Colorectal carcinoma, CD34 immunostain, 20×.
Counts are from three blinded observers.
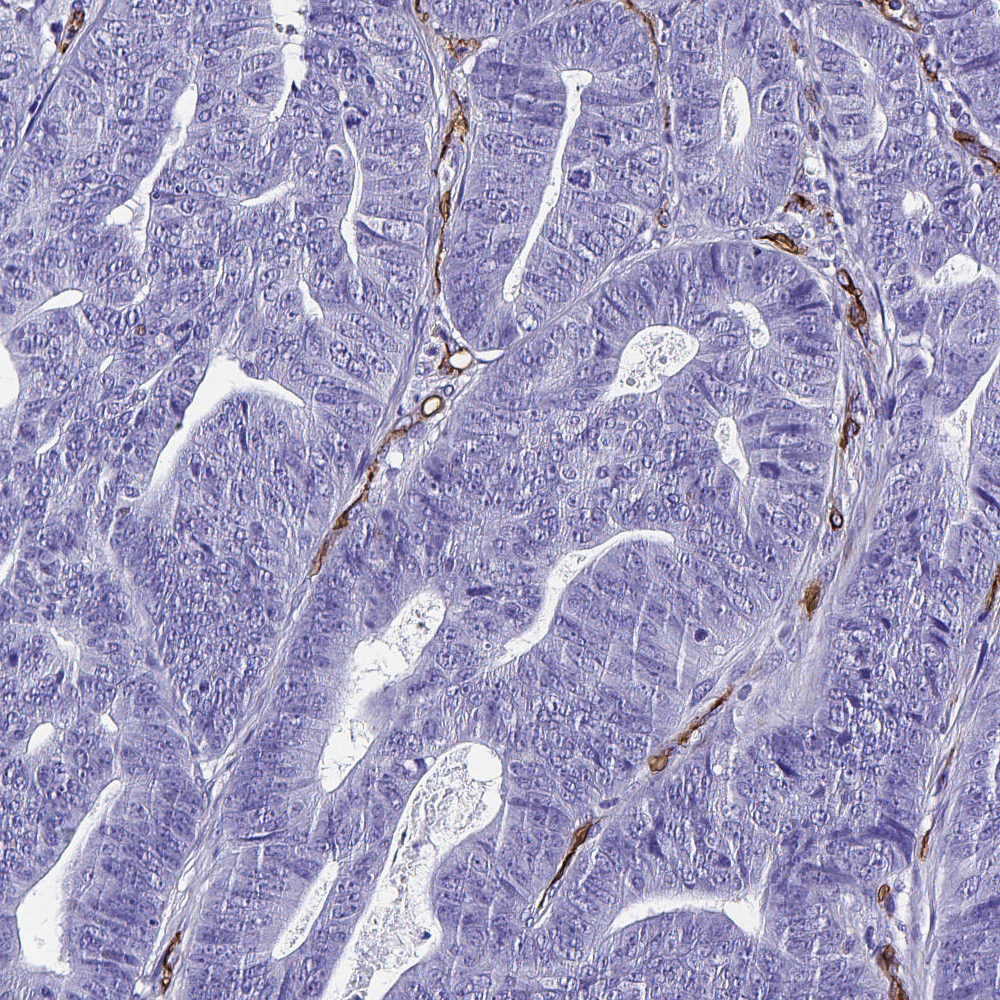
Vessel count, median: 21
Range across observers: 12 to 24
Microvessel density: about 80 per mm²